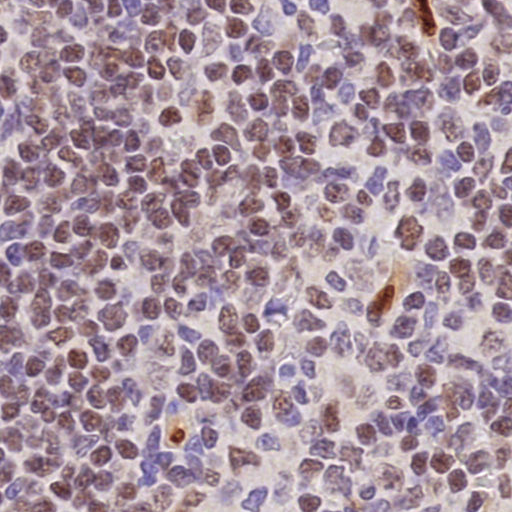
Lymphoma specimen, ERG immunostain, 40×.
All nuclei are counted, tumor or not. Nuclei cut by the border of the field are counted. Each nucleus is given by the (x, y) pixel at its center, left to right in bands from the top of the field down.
Positive:
(2, 34); (29, 61); (35, 16); (38, 2); (39, 37); (46, 54); (52, 2); (64, 8); (72, 52); (94, 5)
(102, 54); (113, 8); (133, 58); (151, 13); (154, 41); (166, 5); (170, 34); (186, 40); (196, 15); (215, 4)
(235, 27); (240, 6); (258, 44); (282, 61); (305, 23); (336, 23); (353, 58); (366, 33); (378, 3); (380, 34)
(382, 17); (407, 17); (409, 50); (424, 14); (443, 63); (447, 37); (454, 14); (466, 58); (496, 10); (502, 42)
(6, 86); (36, 122); (51, 70); (60, 113); (74, 74); (75, 100); (87, 126); (98, 97); (100, 113); (109, 71)
(118, 89); (133, 78); (146, 92); (154, 67); (164, 91); (170, 115); (176, 65); (186, 94); (204, 107); (215, 69)
(236, 107); (240, 73); (257, 100); (264, 70); (279, 105); (279, 125); (284, 87); (300, 107); (312, 73); (330, 78)
(360, 111); (370, 97); (383, 74); (398, 105); (415, 71); (420, 97); (472, 80); (487, 97); (490, 73); (503, 94)
(10, 172); (28, 150); (30, 177); (52, 138); (53, 175); (68, 154); (78, 139); (79, 183); (106, 173); (107, 139)
(130, 141); (136, 161); (136, 183); (153, 145); (156, 169); (168, 183); (189, 171); (203, 158); (215, 177); (220, 154)
(226, 135); (231, 171); (252, 178); (256, 130); (262, 150); (270, 176); (284, 146); (290, 165); (305, 141); (307, 167)
(342, 133); (376, 146); (394, 131); (416, 189); (419, 131); (422, 155); (452, 128); (463, 186); (465, 150); (482, 167)
(498, 190); (506, 161); (15, 204); (23, 224); (34, 250); (45, 225); (51, 205); (61, 232); (81, 224); (81, 249)
(86, 202); (107, 202); (108, 234); (127, 199); (129, 218); (130, 248); (152, 200); (160, 219); (180, 212); (188, 196)
(210, 195); (222, 245); (229, 210); (250, 206); (256, 245); (259, 225); (278, 251); (281, 200); (290, 217); (297, 238)
(316, 241); (325, 212); (331, 253); (336, 192); (343, 236); (352, 213); (363, 197); (391, 194); (409, 231); (436, 248)
(442, 203); (464, 240); (479, 220); (482, 198); (495, 239); (505, 213); (507, 255); (4, 273); (8, 306); (25, 281)
(38, 316); (42, 298); (46, 278); (60, 259); (61, 313); (68, 289); (78, 309); (94, 262); (104, 289); (112, 315)
(117, 262); (149, 258); (151, 307); (159, 282); (165, 264); (172, 308); (178, 284); (187, 265); (204, 256); (205, 275)
(227, 316); (231, 280); (237, 256); (257, 276); (317, 297); (380, 302); (413, 300); (442, 281); (458, 266); (466, 283)
(484, 270); (501, 312); (504, 286); (5, 338); (14, 328); (33, 366); (54, 371); (61, 334); (77, 358); (77, 381)
(86, 327); (98, 373); (99, 346); (126, 343); (167, 343); (186, 361); (206, 350); (221, 364); (235, 337); (244, 362)
(250, 322); (264, 340); (307, 321); (316, 346); (341, 338); (359, 340); (377, 356); (394, 355); (398, 379); (404, 326)
(424, 373); (452, 320); (461, 361); (491, 341); (5, 384); (8, 410); (12, 438); (22, 393); (27, 422); (32, 441)
(38, 400); (48, 415); (50, 440); (59, 398); (66, 420); (76, 401); (83, 443); (90, 419); (95, 395); (107, 428)
(115, 397); (131, 389); (154, 408); (177, 435); (186, 392); (203, 384); (208, 435); (220, 390); (252, 415); (255, 388)
(281, 402); (310, 431); (331, 416); (365, 397); (365, 433); (383, 423); (394, 401); (408, 443); (449, 399); (460, 436)
(465, 395); (502, 425); (507, 405); (6, 472); (34, 486); (42, 464); (44, 506); (61, 488); (67, 470); (81, 498)
(84, 478); (96, 506); (100, 454); (102, 480); (125, 448); (127, 490); (141, 506); (162, 496); (179, 475); (193, 498)
(212, 477); (241, 457); (308, 501); (310, 466); (323, 448); (332, 473); (343, 484); (351, 454); (388, 475); (405, 502)
(416, 491); (419, 461); (441, 461); (456, 479); (475, 500); (477, 461); (500, 458); (504, 484)
Negative:
(78, 15); (122, 30); (131, 6); (210, 38); (235, 51); (263, 20); (287, 6); (303, 56); (318, 5); (353, 41)
(467, 34); (11, 123); (120, 117); (316, 93); (322, 112); (346, 92); (450, 89); (497, 123); (505, 109); (334, 174)
(377, 179); (449, 160); (481, 136); (508, 181); (6, 230); (14, 253); (198, 302); (214, 295); (275, 306); (335, 280)
(355, 305); (425, 275); (429, 313); (473, 301); (14, 363); (144, 332); (187, 333); (286, 370); (307, 367); (416, 346)
(437, 349); (503, 361); (122, 421); (154, 437); (175, 405); (193, 443); (266, 441); (290, 417); (300, 393); (399, 418)
(413, 425); (416, 394); (427, 407); (434, 424); (483, 397); (504, 385); (12, 489); (145, 480); (148, 468); (149, 454)
(164, 458); (193, 462); (254, 499); (368, 492); (377, 505); (432, 508)
ERG-positive nuclei: 308 of 374 (82%)